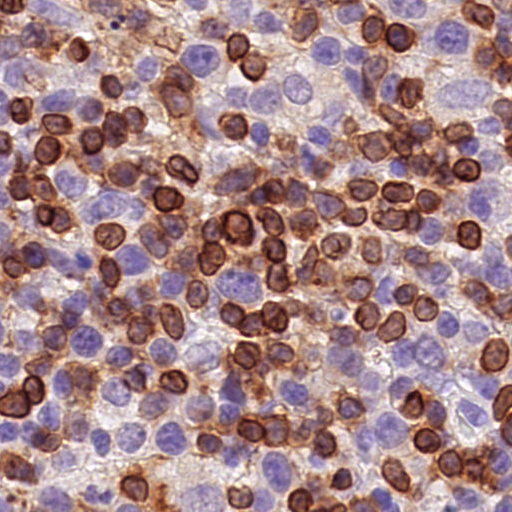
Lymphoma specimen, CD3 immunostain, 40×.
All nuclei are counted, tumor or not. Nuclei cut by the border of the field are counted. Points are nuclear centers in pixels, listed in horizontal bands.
Positive:
(12, 4); (32, 34); (78, 48); (108, 5); (138, 19); (216, 28); (237, 47); (303, 24); (372, 29); (398, 36)
(477, 13); (485, 57); (22, 109); (56, 122); (91, 109); (110, 85); (134, 119); (177, 102); (178, 77); (233, 125)
(253, 65); (350, 127); (374, 68); (389, 113); (409, 91); (502, 74); (504, 109); (4, 142); (19, 187); (44, 188)
(48, 150); (92, 140); (114, 129); (124, 172); (150, 165); (150, 185); (182, 168); (274, 191); (324, 168); (342, 151)
(362, 188); (377, 145); (397, 190); (404, 141); (421, 163); (442, 174); (457, 130); (466, 167); (509, 143); (33, 253)
(44, 213); (59, 219); (110, 235); (153, 239); (167, 198); (174, 224); (211, 231); (237, 226); (270, 219); (274, 249)
(303, 220); (335, 246); (372, 249); (392, 218); (414, 219); (427, 201); (468, 234); (508, 246); (14, 266); (109, 272)
(118, 310); (188, 256); (197, 292); (211, 258); (231, 313); (274, 315); (277, 277); (308, 263); (315, 313); (325, 271)
(360, 289); (367, 314); (405, 293); (425, 308); (478, 290); (503, 305); (40, 364); (54, 336); (83, 377); (139, 329)
(171, 320); (173, 380); (246, 353); (253, 325); (342, 334); (392, 327); (495, 354); (14, 403); (34, 388); (46, 439)
(208, 442); (251, 429); (276, 431); (323, 443); (348, 406); (413, 404); (426, 439); (502, 402); (507, 427); (4, 506)
(15, 466); (136, 486); (240, 496); (300, 501); (342, 479); (362, 506); (395, 474); (450, 463); (474, 467)
55% of the counted nuclei are positive (119 positive).